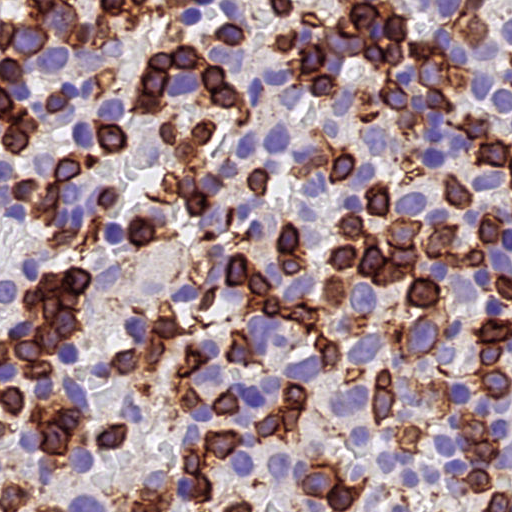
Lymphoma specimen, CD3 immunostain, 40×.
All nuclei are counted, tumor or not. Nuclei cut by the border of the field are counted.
CD3-positive cells: about 48% of roughly 240 counted